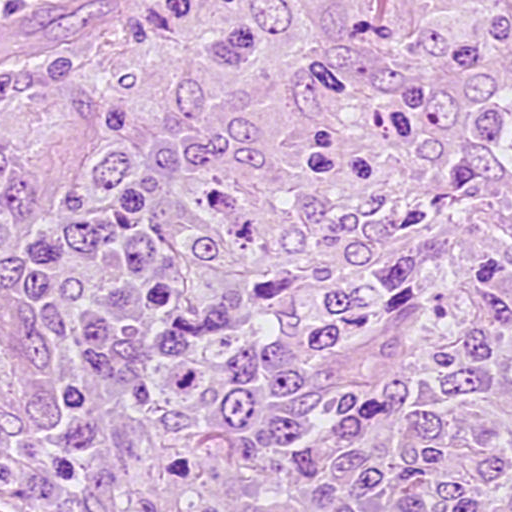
Tissue section, hematoxylin and eosin, high power.
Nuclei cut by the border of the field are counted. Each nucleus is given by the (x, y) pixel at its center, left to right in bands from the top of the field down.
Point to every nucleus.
(12, 7) (34, 20) (77, 18) (136, 29) (155, 19) (177, 6) (225, 53) (240, 37) (270, 14) (335, 23)
(346, 58) (361, 26) (383, 31) (432, 41) (465, 55) (499, 27) (3, 81) (22, 80) (59, 67) (82, 107)
(116, 117) (127, 80) (189, 96) (234, 100) (304, 93) (325, 76) (377, 118) (387, 79) (400, 122) (413, 96)
(441, 109) (479, 87) (489, 124) (2, 160) (111, 169) (149, 183) (166, 157) (207, 149) (242, 130) (250, 156)
(319, 162) (322, 138) (359, 166) (429, 149) (463, 175) (481, 160) (20, 199) (45, 248) (74, 201) (81, 236)
(106, 227) (122, 219) (131, 200) (138, 249) (204, 247) (220, 200) (243, 229) (292, 240) (311, 208) (330, 240)
(348, 221) (357, 253) (370, 205) (375, 230) (412, 217) (10, 270) (36, 284) (51, 318) (71, 288) (118, 298)
(158, 293) (216, 317) (232, 298) (271, 287) (321, 273) (336, 301) (362, 295) (394, 272) (401, 305) (439, 310)
(486, 270) (497, 306) (34, 348) (95, 330) (99, 361) (129, 330) (130, 351) (172, 342) (185, 378) (186, 325)
(243, 366) (275, 356) (285, 383) (287, 323) (323, 336) (355, 320) (389, 347) (443, 358) (459, 381) (476, 344)
(9, 422) (43, 409) (73, 397) (81, 435) (140, 392) (174, 420) (208, 395) (237, 407) (262, 438) (284, 429)
(302, 403) (346, 402) (349, 424) (371, 408) (395, 390) (425, 394) (427, 424) (4, 472) (28, 448) (38, 488)
(62, 466) (75, 505) (147, 505) (178, 467) (245, 448) (304, 461) (322, 494) (350, 460) (369, 478) (408, 454)
(409, 472) (409, 503) (431, 454) (439, 507) (448, 490) (465, 505) (490, 467)
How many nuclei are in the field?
The field holds 137 nuclei.